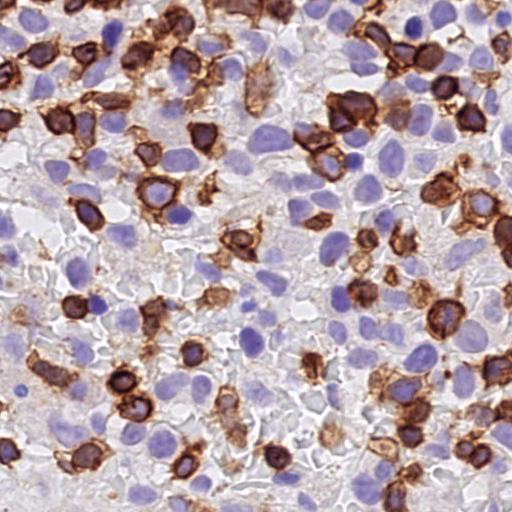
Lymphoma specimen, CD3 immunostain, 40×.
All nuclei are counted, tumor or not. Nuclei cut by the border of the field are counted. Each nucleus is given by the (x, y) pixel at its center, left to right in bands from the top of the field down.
CD3-positive cells: 64 of 155 (41%)
Positive:
(6, 3); (40, 52); (74, 4); (85, 52); (134, 57); (186, 24); (186, 58); (243, 6); (281, 9); (377, 35)
(404, 52); (428, 55); (500, 42); (4, 73); (7, 119); (59, 120); (84, 127); (112, 100); (257, 86); (338, 120)
(357, 104); (443, 86); (470, 117); (148, 152); (157, 191); (202, 133); (330, 166); (439, 188); (88, 214); (240, 238)
(319, 220); (366, 237); (396, 244); (483, 203); (502, 231); (507, 255); (73, 306); (153, 306); (171, 304); (216, 295)
(359, 261); (363, 291); (390, 277); (418, 293); (445, 316); (508, 294); (51, 371); (122, 380); (191, 353); (497, 369)
(136, 408); (227, 402); (384, 446); (403, 388); (410, 434); (420, 409); (6, 451); (65, 465); (86, 454); (184, 466)
(277, 456); (395, 496); (463, 448); (480, 456)
Negative:
(10, 38); (32, 19); (111, 32); (210, 47); (257, 42); (317, 7); (340, 19); (358, 48); (359, 1); (413, 27)
(442, 13); (449, 63); (474, 14); (480, 58); (502, 18); (42, 87); (95, 73); (113, 121); (173, 107); (177, 73)
(231, 69); (302, 127); (363, 67); (391, 90); (414, 82); (419, 119); (490, 103); (55, 169); (84, 191); (94, 158)
(179, 159); (238, 161); (270, 139); (307, 180); (352, 160); (356, 136); (368, 189); (391, 158); (424, 160); (443, 131)
(507, 138); (5, 226); (122, 235); (178, 214); (299, 210); (325, 198); (332, 247); (384, 221); (464, 250); (10, 258)
(76, 272); (96, 304); (208, 270); (247, 306); (265, 316); (271, 281); (339, 298); (394, 298); (413, 264); (492, 307)
(81, 351); (129, 320); (249, 342); (331, 369); (336, 331); (362, 357); (366, 326); (391, 332); (421, 358); (462, 381)
(470, 337); (19, 390); (66, 429); (78, 390); (97, 422); (133, 433); (161, 443); (170, 384); (200, 387); (256, 391)
(312, 400); (332, 394); (503, 433); (140, 493); (176, 504); (200, 483); (284, 477); (306, 501); (366, 488); (383, 468)
(435, 450)